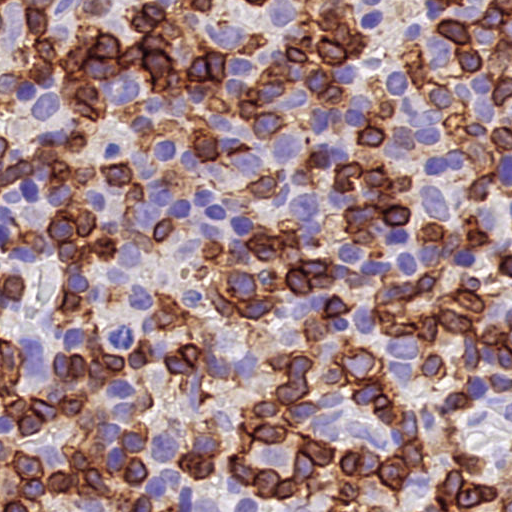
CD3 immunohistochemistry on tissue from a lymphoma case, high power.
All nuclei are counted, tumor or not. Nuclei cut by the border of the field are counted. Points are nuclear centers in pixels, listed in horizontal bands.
56% of the counted nuclei are positive (139 positive).
Positive:
(35, 21) (40, 2) (43, 49) (74, 59) (107, 46) (132, 54) (147, 18) (154, 41) (201, 4) (256, 1)
(277, 56) (296, 54) (327, 19) (330, 49) (342, 34) (453, 31) (469, 60) (492, 19) (7, 83) (84, 109)
(88, 93) (98, 68) (139, 124) (156, 64) (197, 94) (198, 69) (215, 64) (236, 87) (247, 108) (265, 124)
(269, 91) (317, 80) (331, 95) (385, 109) (440, 97) (453, 122) (502, 92) (2, 145) (16, 171) (60, 171)
(76, 141) (84, 174) (117, 173) (206, 148) (262, 187) (300, 177) (345, 175) (370, 136) (374, 178) (474, 129)
(480, 187) (502, 138) (59, 196) (59, 229) (66, 251) (85, 224) (104, 246) (134, 194) (162, 228) (211, 250)
(238, 252) (263, 251) (289, 238) (358, 217) (397, 215) (432, 232) (451, 244) (476, 238) (13, 288) (69, 302)
(164, 319) (218, 300) (241, 284) (256, 308) (298, 283) (314, 267) (321, 281) (334, 307) (393, 293) (425, 283)
(469, 301) (471, 283) (507, 265) (9, 358) (60, 364) (76, 366) (96, 370) (113, 361) (136, 359) (174, 364)
(189, 353) (279, 360) (298, 370) (315, 329) (332, 375) (358, 363) (401, 328) (429, 329) (431, 365) (453, 321)
(470, 353) (500, 382) (505, 356) (16, 409) (29, 425) (43, 408) (70, 404) (133, 442) (264, 409) (270, 433)
(288, 394) (301, 410) (367, 393) (380, 402) (455, 400) (14, 506) (27, 464) (33, 489) (59, 481) (78, 459)
(94, 478) (116, 458) (134, 471) (143, 505) (196, 465) (245, 473) (267, 482) (285, 488) (303, 468) (319, 452)
(347, 493) (349, 462) (369, 464) (393, 471) (411, 454) (451, 485) (468, 498) (487, 491) (508, 507)